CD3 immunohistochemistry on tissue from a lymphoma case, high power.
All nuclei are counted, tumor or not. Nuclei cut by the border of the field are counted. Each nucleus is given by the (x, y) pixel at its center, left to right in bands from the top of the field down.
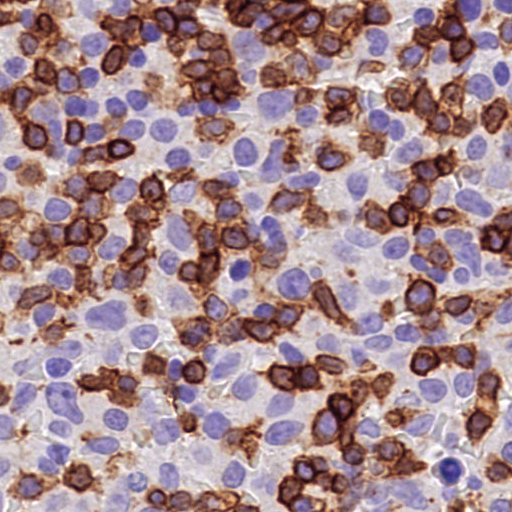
Positive:
(28, 43), (45, 22), (112, 58), (114, 26), (133, 32), (164, 18), (175, 45), (183, 8), (188, 27), (209, 39)
(218, 56), (234, 4), (248, 12), (273, 32), (288, 10), (288, 37), (310, 22), (330, 43), (341, 15), (376, 14)
(426, 35), (451, 27), (461, 47), (21, 98), (44, 69), (67, 81), (196, 69), (204, 84), (218, 94), (229, 79)
(272, 76), (298, 64), (303, 95), (336, 94), (337, 114), (370, 65), (401, 97), (424, 101), (440, 122), (452, 99)
(461, 126), (494, 114), (30, 173), (34, 135), (74, 132), (75, 186), (94, 153), (101, 180), (119, 147), (150, 189)
(212, 187), (331, 158), (370, 144), (426, 169), (444, 164), (7, 207), (37, 238), (55, 231), (77, 230), (91, 205)
(134, 255), (141, 213), (141, 233), (208, 239), (227, 208), (234, 239), (252, 232), (286, 200), (377, 220), (398, 213)
(417, 194), (437, 255), (442, 214), (494, 239), (503, 221), (509, 245), (8, 261), (33, 296), (138, 272), (188, 271)
(207, 264), (215, 308), (268, 261), (287, 316), (327, 302), (419, 296), (430, 319), (456, 304), (54, 332), (127, 383)
(153, 363), (193, 331), (193, 371), (261, 331), (281, 376), (307, 376), (330, 364), (420, 363), (463, 356), (488, 383)
(190, 422), (324, 424), (340, 405), (359, 391), (380, 385), (393, 417), (478, 423), (29, 487), (78, 477), (156, 497)
(179, 500), (206, 502), (227, 499), (245, 508), (288, 489), (304, 471), (320, 465), (338, 483), (353, 455), (387, 450)
(402, 467), (496, 472)
49% of the counted nuclei are positive (122 positive).